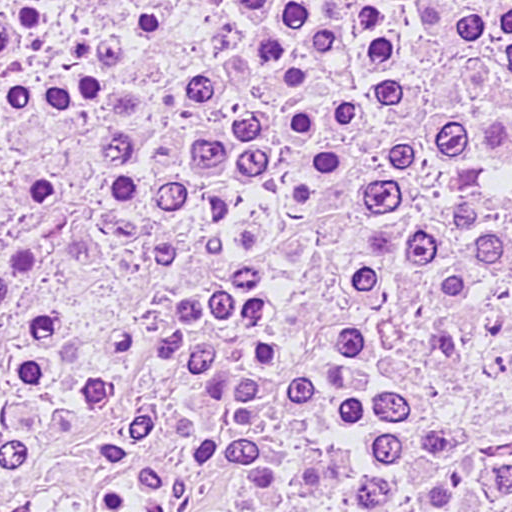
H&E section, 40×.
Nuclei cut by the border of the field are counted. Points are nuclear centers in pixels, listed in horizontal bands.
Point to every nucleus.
(3, 39); (27, 16); (80, 48); (109, 50); (147, 21); (225, 38); (253, 3); (269, 50); (293, 15); (323, 40)
(369, 17); (378, 49); (429, 14); (470, 27); (507, 21); (509, 55); (17, 95); (58, 98); (87, 86); (126, 104)
(199, 88); (293, 77); (300, 121); (344, 113); (388, 92); (40, 189); (117, 149); (122, 187); (208, 153); (246, 128)
(252, 162); (326, 161); (401, 155); (451, 137); (465, 179); (495, 134); (114, 225); (164, 253); (171, 195); (216, 208)
(246, 239); (300, 193); (378, 242); (382, 195); (420, 248); (463, 214); (488, 249); (2, 288); (23, 260); (187, 310)
(221, 304); (245, 278); (252, 310); (364, 278); (452, 284); (29, 371); (40, 326); (123, 342); (170, 344); (201, 357)
(263, 352); (335, 376); (349, 341); (443, 343); (494, 329); (93, 389); (140, 426); (184, 427); (216, 386); (241, 415)
(245, 390); (300, 390); (350, 410); (389, 406); (433, 442); (12, 453); (22, 508); (112, 452); (112, 499); (148, 477)
(152, 507); (178, 488); (204, 451); (241, 450); (260, 475); (310, 476); (371, 491); (386, 448); (438, 496); (455, 478)
(498, 450); (503, 478)
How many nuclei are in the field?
The field holds 92 nuclei.